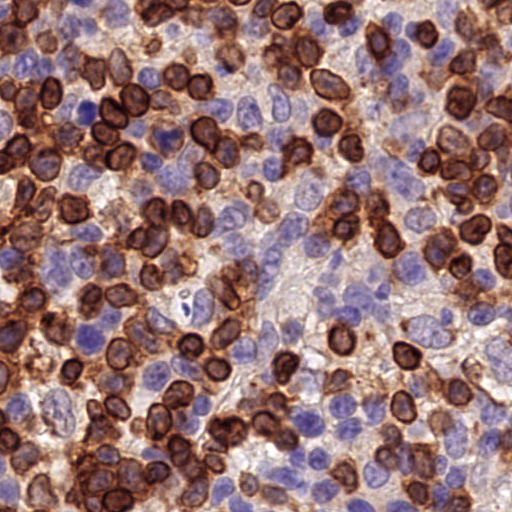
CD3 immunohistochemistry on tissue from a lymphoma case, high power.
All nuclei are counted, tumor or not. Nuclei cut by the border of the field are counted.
About 64% of the roughly 190 nuclei counted are positive.